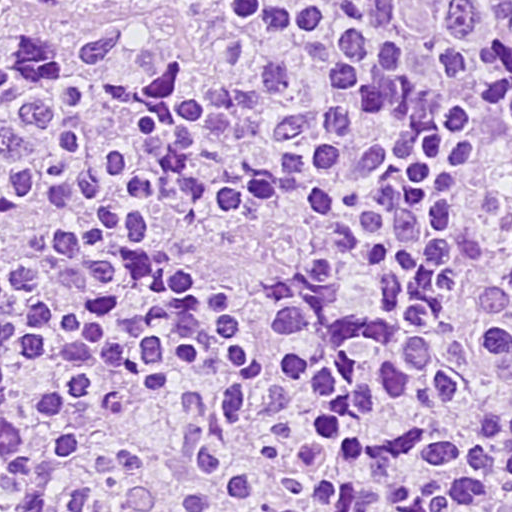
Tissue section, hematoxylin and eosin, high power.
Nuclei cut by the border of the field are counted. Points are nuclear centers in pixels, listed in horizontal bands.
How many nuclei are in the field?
The field holds 166 nuclei.
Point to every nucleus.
(30, 49), (97, 49), (233, 52), (244, 7), (274, 16), (308, 17), (316, 50), (349, 8), (352, 44), (379, 12)
(388, 55), (451, 61), (460, 17), (502, 8), (502, 52), (2, 76), (26, 72), (36, 113), (49, 69), (73, 95)
(114, 89), (145, 124), (157, 109), (163, 81), (189, 109), (216, 122), (217, 97), (244, 97), (274, 75), (290, 126)
(336, 119), (342, 76), (370, 97), (402, 96), (423, 125), (455, 118), (495, 90), (13, 144), (21, 181), (55, 168)
(68, 140), (87, 182), (114, 161), (139, 186), (173, 160), (182, 135), (191, 186), (260, 188), (286, 182), (291, 162)
(325, 155), (372, 157), (388, 171), (402, 148), (417, 171), (431, 144), (443, 181), (459, 152), (5, 204), (37, 242)
(59, 193), (65, 243), (92, 236), (106, 216), (135, 225), (227, 198), (319, 200), (344, 236), (350, 198), (370, 220)
(376, 253), (387, 197), (403, 224), (412, 194), (436, 250), (438, 214), (468, 248), (23, 278), (38, 315), (99, 269)
(100, 305), (135, 262), (155, 314), (158, 281), (160, 256), (179, 281), (183, 304), (217, 301), (276, 290), (314, 306)
(318, 287), (319, 268), (389, 290), (405, 259), (415, 314), (423, 277), (423, 298), (445, 278), (492, 299), (8, 330)
(31, 345), (69, 322), (75, 350), (92, 331), (112, 354), (130, 365), (131, 325), (150, 349), (154, 380), (185, 325)
(185, 352), (203, 338), (226, 325), (235, 354), (250, 370), (289, 320), (293, 365), (323, 381), (343, 365), (344, 328)
(378, 330), (392, 379), (416, 352), (457, 352), (496, 340), (8, 437), (50, 403), (65, 444), (78, 384), (111, 401)
(190, 439), (192, 402), (214, 427), (232, 401), (274, 400), (280, 429), (326, 425), (339, 404), (350, 447), (362, 397)
(422, 396), (443, 385), (490, 424), (18, 464), (30, 503), (78, 498), (128, 459), (139, 498), (192, 503), (206, 461)
(238, 485), (268, 451), (291, 484), (311, 456), (324, 491), (344, 496), (364, 499), (391, 449), (399, 493), (412, 505)
(429, 488), (437, 503), (439, 453), (465, 489), (478, 457), (509, 464)